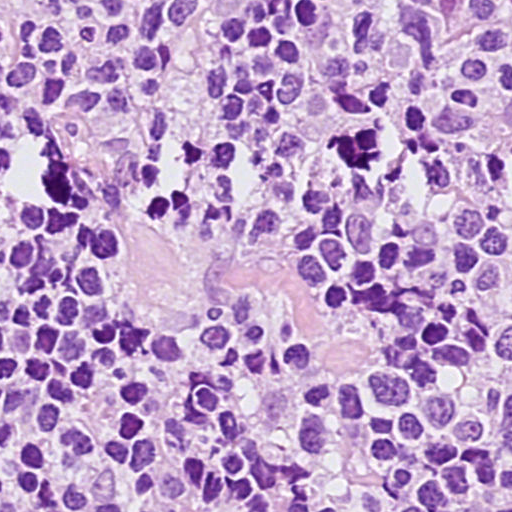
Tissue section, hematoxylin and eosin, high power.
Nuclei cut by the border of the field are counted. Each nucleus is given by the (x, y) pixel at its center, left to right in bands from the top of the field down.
Nuclei:
(26, 30) (28, 51) (50, 41) (67, 61) (83, 11) (87, 33) (111, 6) (117, 32) (144, 58) (151, 20)
(163, 54) (180, 10) (232, 28) (254, 10) (258, 36) (278, 6) (283, 23) (287, 51) (305, 12) (360, 44)
(361, 22) (417, 30) (446, 9) (482, 7) (493, 40) (7, 102) (21, 74) (33, 120) (49, 65) (52, 90)
(71, 127) (82, 100) (102, 73) (116, 98) (150, 85) (158, 125) (216, 81) (231, 107) (242, 85) (254, 105)
(262, 64) (265, 88) (271, 115) (288, 88) (335, 66) (351, 103) (359, 67) (379, 94) (414, 81) (414, 117)
(450, 120) (464, 96) (473, 68) (505, 75) (4, 157) (6, 130) (49, 145) (57, 181) (82, 185) (126, 169)
(149, 173) (153, 151) (190, 153) (221, 154) (224, 188) (237, 129) (270, 171) (283, 189) (287, 144) (350, 152)
(360, 188) (366, 138) (393, 173) (410, 144) (427, 142) (436, 172) (494, 165) (21, 254) (32, 216) (59, 220)
(79, 201) (97, 240) (111, 195) (158, 206) (178, 199) (211, 213) (264, 224) (305, 237) (314, 199) (331, 217)
(332, 252) (358, 232) (388, 254) (468, 223) (492, 211) (493, 240) (21, 315) (30, 285) (41, 258) (42, 306)
(55, 275) (67, 310) (89, 281) (214, 313) (241, 309) (310, 269) (335, 296) (362, 271) (366, 293) (408, 315)
(418, 258) (437, 280) (446, 310) (457, 286) (463, 257) (487, 277) (7, 366) (21, 340) (37, 368) (46, 338)
(71, 345) (82, 376) (103, 355) (104, 333) (119, 373) (132, 338) (165, 348) (200, 379) (214, 335) (229, 357)
(254, 331) (254, 361) (273, 364) (286, 331) (297, 355) (391, 354) (406, 341) (419, 369) (433, 332) (450, 355)
(475, 339) (504, 344) (4, 432) (15, 399) (48, 416) (59, 390) (76, 440) (129, 425) (133, 392) (175, 429)
(193, 412) (206, 398) (228, 423) (311, 432) (316, 394) (349, 401) (381, 424) (389, 388) (409, 425) (440, 409)
(467, 429) (491, 399) (508, 405) (27, 480) (31, 455) (44, 492) (73, 497) (103, 485) (108, 508) (116, 450)
(142, 453) (143, 482) (171, 486) (194, 469) (211, 487) (233, 462) (239, 486) (248, 448) (257, 503) (263, 472)
(294, 471) (297, 507) (298, 492) (383, 448) (401, 475) (412, 508) (431, 495) (439, 452) (455, 478) (473, 454)
(484, 471) (505, 477)
The field holds 192 nuclei.